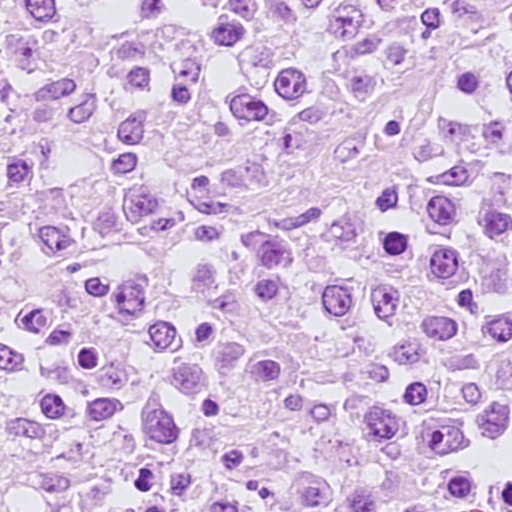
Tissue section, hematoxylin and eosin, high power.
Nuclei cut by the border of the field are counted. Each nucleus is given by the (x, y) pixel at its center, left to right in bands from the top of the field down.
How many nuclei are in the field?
The field holds 99 nuclei.
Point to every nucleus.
(22, 51); (40, 8); (130, 50); (151, 7); (225, 33); (243, 7); (283, 12); (310, 3); (344, 21); (366, 45)
(386, 4); (396, 54); (429, 20); (466, 10); (55, 89); (83, 108); (138, 76); (180, 92); (185, 69); (246, 107)
(289, 83); (311, 114); (363, 86); (392, 127); (467, 82); (509, 82); (17, 170); (44, 149); (124, 162); (131, 128)
(199, 181); (220, 128); (232, 179); (289, 140); (350, 146); (426, 151); (449, 176); (455, 131); (493, 131); (53, 237)
(108, 218); (143, 204); (163, 223); (206, 232); (212, 206); (269, 254); (295, 219); (343, 229); (386, 199); (394, 243)
(440, 209); (495, 222); (37, 319); (73, 266); (95, 287); (130, 298); (226, 303); (265, 288); (336, 299); (385, 300)
(443, 263); (467, 300); (8, 357); (57, 336); (87, 357); (113, 376); (161, 333); (186, 377); (202, 331); (228, 357)
(264, 370); (379, 373); (407, 351); (439, 327); (500, 327); (25, 428); (52, 406); (99, 409); (160, 425); (201, 436)
(209, 407); (293, 402); (320, 412); (381, 422); (415, 392); (442, 438); (470, 392); (493, 419); (54, 483); (143, 480)
(179, 481); (222, 506); (232, 458); (251, 485); (263, 493); (309, 495); (362, 503); (458, 485); (507, 493)